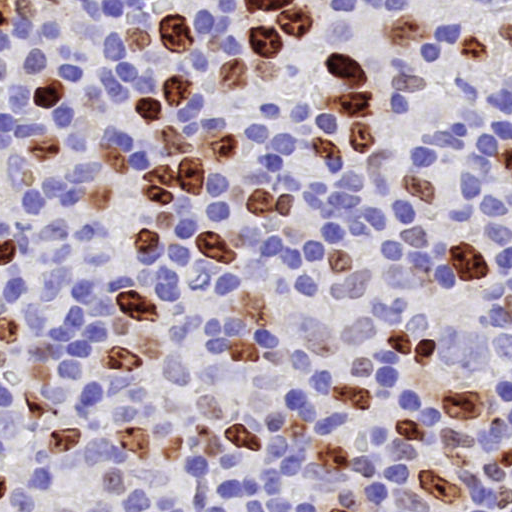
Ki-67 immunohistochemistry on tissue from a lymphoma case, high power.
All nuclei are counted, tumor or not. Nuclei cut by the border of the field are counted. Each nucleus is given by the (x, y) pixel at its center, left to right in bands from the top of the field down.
Positive:
(4, 13), (26, 8), (137, 38), (175, 32), (213, 45), (265, 5), (265, 40), (295, 21), (404, 28), (473, 48)
(506, 32), (48, 94), (148, 108), (176, 90), (233, 74), (266, 70), (345, 68), (350, 103), (408, 82), (42, 146)
(112, 157), (160, 175), (173, 141), (190, 174), (219, 145), (325, 148), (360, 135), (379, 157), (417, 188), (506, 158)
(6, 250), (100, 197), (146, 240), (155, 194), (165, 220), (214, 247), (260, 202), (284, 203), (137, 304), (255, 306)
(339, 260), (351, 284), (467, 261), (508, 303), (1, 358), (7, 330), (41, 373), (44, 350), (121, 358), (149, 344)
(243, 350), (274, 357), (361, 367), (399, 341), (425, 347), (36, 405), (62, 440), (135, 441), (172, 447), (208, 406)
(209, 440), (242, 436), (297, 427), (352, 395), (408, 429), (454, 438), (461, 404), (1, 485), (112, 481), (333, 455)
(345, 498), (400, 449), (409, 500), (437, 485), (471, 484), (493, 471), (505, 458), (505, 496)
Negative:
(3, 41), (21, 27), (34, 62), (51, 29), (63, 51), (90, 8), (113, 7), (113, 47), (135, 3), (142, 19)
(198, 60), (203, 21), (220, 25), (226, 5), (231, 45), (337, 32), (342, 4), (374, 1), (396, 4), (397, 62)
(430, 51), (447, 32), (2, 69), (6, 122), (18, 99), (62, 114), (70, 72), (92, 91), (111, 84), (126, 71)
(143, 84), (190, 108), (213, 123), (269, 109), (291, 69), (298, 113), (326, 122), (398, 104), (464, 85), (470, 116)
(501, 100), (4, 140), (16, 170), (29, 129), (52, 185), (76, 141), (83, 171), (117, 138), (137, 160), (190, 128)
(216, 184), (256, 133), (271, 161), (283, 143), (290, 183), (317, 187), (333, 164), (350, 181), (380, 184), (423, 155)
(443, 140), (458, 129), (469, 185), (478, 162), (487, 144), (501, 129), (3, 227), (21, 241), (23, 225), (33, 201)
(54, 230), (60, 252), (71, 195), (90, 231), (152, 254), (178, 254), (181, 204), (186, 228), (217, 210), (249, 235)
(271, 245), (310, 199), (313, 249), (327, 210), (331, 232), (344, 200), (350, 215), (357, 228), (374, 216), (391, 249)
(402, 210), (415, 236), (439, 249), (462, 212), (492, 206), (498, 232), (13, 289), (33, 317), (55, 282), (74, 317)
(82, 289), (97, 258), (102, 306), (119, 283), (144, 276), (167, 283), (200, 281), (205, 266), (225, 284), (253, 270)
(281, 286), (291, 257), (306, 285), (386, 313), (399, 304), (400, 277), (420, 260), (444, 276), (493, 293), (496, 315)
(504, 257), (59, 333), (68, 368), (78, 348), (96, 331), (118, 383), (120, 325), (174, 369), (176, 333), (190, 322)
(211, 327), (217, 345), (233, 325), (265, 339), (300, 360), (321, 382), (359, 331), (386, 356), (386, 377), (416, 325)
(503, 344), (5, 396), (9, 423), (53, 394), (91, 391), (123, 413), (137, 394), (162, 427), (251, 422), (274, 421)
(277, 445), (294, 398), (307, 411), (331, 422), (378, 435), (409, 400), (428, 416), (489, 438), (504, 390), (22, 499)
(39, 478), (40, 456), (97, 450), (119, 455), (136, 501), (165, 501), (196, 464), (200, 494), (216, 508), (227, 460)
(230, 488), (250, 484), (254, 506), (270, 481), (277, 504), (290, 465), (304, 507), (321, 472), (363, 466), (375, 491)
(396, 473)
30% of the counted nuclei are positive (78 of 259).